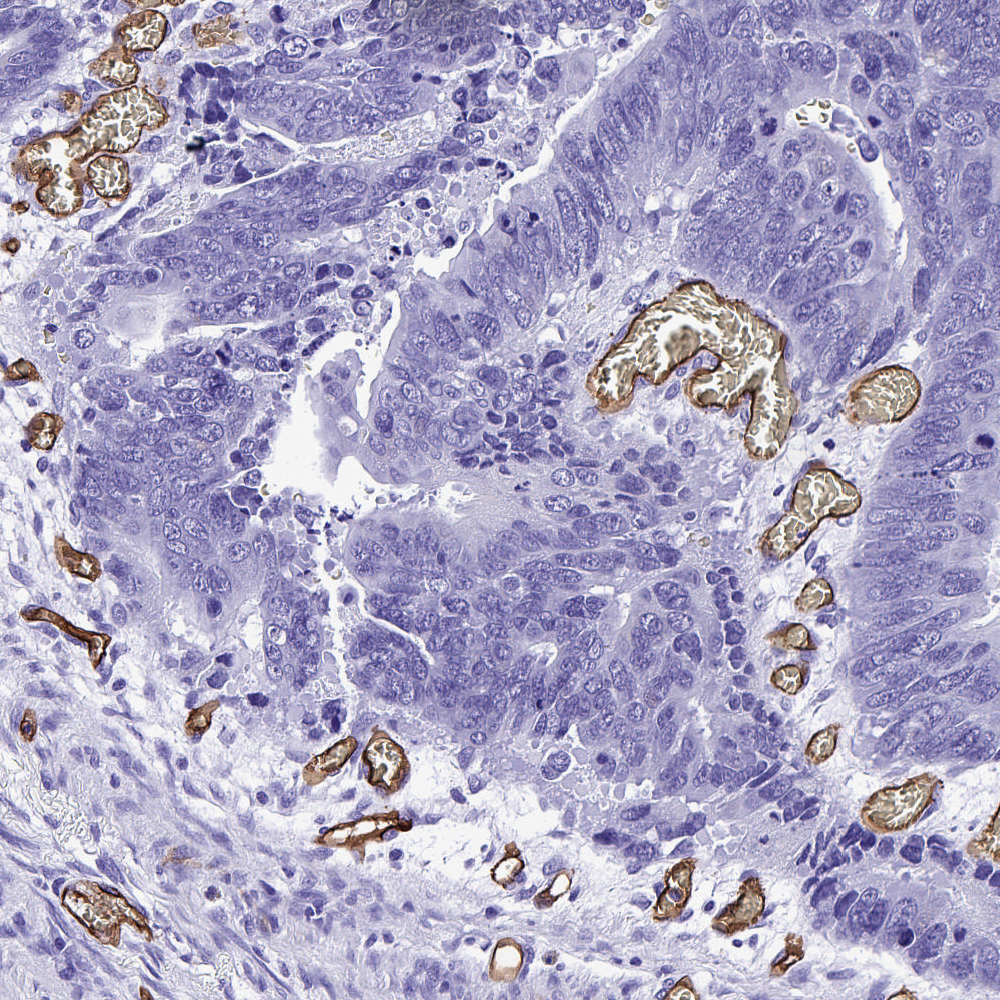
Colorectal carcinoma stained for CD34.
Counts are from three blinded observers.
The field holds about 32 CD34-positive vessels, or roughly 130 per mm². The observers' counts ran from 30 to 36.